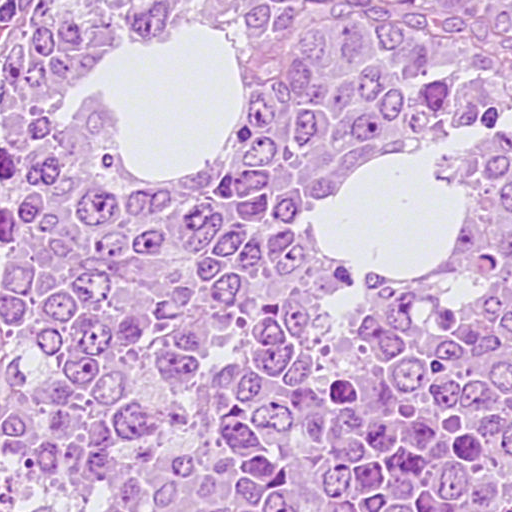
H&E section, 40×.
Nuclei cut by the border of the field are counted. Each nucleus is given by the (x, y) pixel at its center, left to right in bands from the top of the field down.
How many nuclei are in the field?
The field holds 154 nuclei.
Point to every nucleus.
(7, 10) (23, 4) (38, 11) (42, 41) (69, 31) (151, 20) (257, 15) (283, 19) (312, 44) (341, 10)
(350, 42) (360, 2) (377, 12) (388, 35) (415, 20) (453, 23) (479, 29) (481, 62) (502, 22) (1, 90)
(13, 65) (35, 73) (39, 127) (58, 67) (94, 122) (260, 110) (280, 90) (297, 76) (304, 126) (313, 94)
(342, 96) (366, 125) (370, 82) (391, 103) (418, 121) (435, 94) (469, 114) (489, 117) (5, 165) (33, 173)
(49, 169) (63, 186) (107, 159) (225, 186) (243, 133) (250, 182) (259, 151) (286, 153) (322, 188) (340, 129)
(394, 146) (496, 166) (6, 225) (27, 212) (47, 221) (59, 247) (95, 206) (112, 244) (136, 202) (147, 242)
(159, 200) (197, 215) (204, 232) (230, 240) (249, 253) (253, 206) (280, 240) (285, 210) (463, 240) (506, 197)
(10, 308) (20, 279) (44, 283) (60, 307) (92, 286) (99, 263) (162, 311) (181, 295) (207, 268) (225, 287)
(270, 308) (289, 261) (295, 319) (342, 275) (374, 279) (386, 292) (405, 299) (445, 319) (486, 261) (491, 305)
(14, 372) (49, 340) (80, 369) (95, 339) (129, 328) (176, 363) (186, 340) (240, 322) (268, 332) (276, 359)
(295, 373) (369, 328) (391, 344) (398, 320) (408, 374) (435, 365) (448, 350) (465, 334) (485, 345) (501, 375)
(506, 321) (12, 426) (13, 447) (59, 419) (61, 394) (99, 433) (109, 387) (130, 421) (233, 411) (238, 435)
(247, 386) (272, 416) (302, 398) (315, 426) (342, 391) (344, 421) (379, 438) (407, 409) (421, 433) (445, 393)
(451, 423) (466, 447) (472, 391) (491, 425) (506, 439) (47, 457) (98, 464) (129, 490) (144, 453) (165, 494)
(182, 465) (206, 486) (223, 464) (249, 488) (256, 466) (276, 503) (278, 478) (335, 480) (353, 450) (368, 474)
(374, 502) (407, 461) (431, 504) (453, 482)